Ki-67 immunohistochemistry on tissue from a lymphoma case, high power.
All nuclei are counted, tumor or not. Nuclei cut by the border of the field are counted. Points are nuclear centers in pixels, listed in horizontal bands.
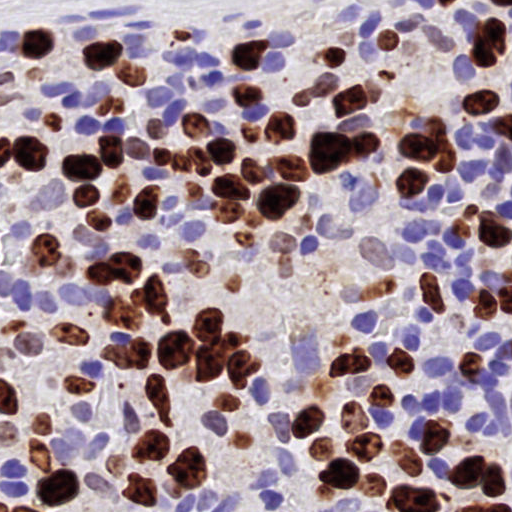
Positive:
(36, 43), (101, 54), (180, 34), (248, 54), (334, 56), (388, 40), (438, 38), (444, 1), (488, 42), (502, 2)
(6, 77), (9, 97), (34, 74), (52, 121), (105, 106), (118, 106), (129, 73), (194, 125), (246, 95), (280, 127)
(317, 89), (355, 98), (387, 74), (480, 102), (504, 126), (4, 151), (29, 153), (80, 166), (110, 150), (120, 189)
(136, 148), (154, 128), (161, 156), (179, 162), (193, 190), (199, 160), (221, 151), (230, 188), (250, 133), (251, 171)
(289, 167), (338, 149), (411, 182), (418, 147), (442, 146), (45, 250), (85, 236), (86, 195), (98, 220), (146, 202)
(226, 212), (244, 238), (252, 219), (277, 200), (282, 242), (303, 224), (375, 253), (456, 234), (470, 211), (493, 233)
(65, 267), (116, 269), (122, 314), (152, 297), (196, 263), (233, 283), (285, 265), (349, 293), (378, 289), (431, 292)
(485, 305), (505, 299), (507, 275), (12, 327), (28, 343), (70, 334), (129, 354), (175, 349), (208, 325), (209, 362)
(232, 340), (239, 368), (350, 363), (400, 362), (470, 365), (7, 398), (7, 433), (42, 424), (78, 384), (131, 420)
(152, 446), (158, 397), (215, 422), (227, 402), (241, 440), (296, 423), (320, 387), (353, 418), (365, 446), (381, 396)
(434, 437), (39, 454), (57, 487), (98, 483), (115, 465), (140, 490), (186, 471), (321, 449), (340, 474), (372, 484)
(413, 499), (468, 472), (473, 508), (493, 481), (497, 508)
Ki-67-positive nuclei: 115 (52% of all counted)